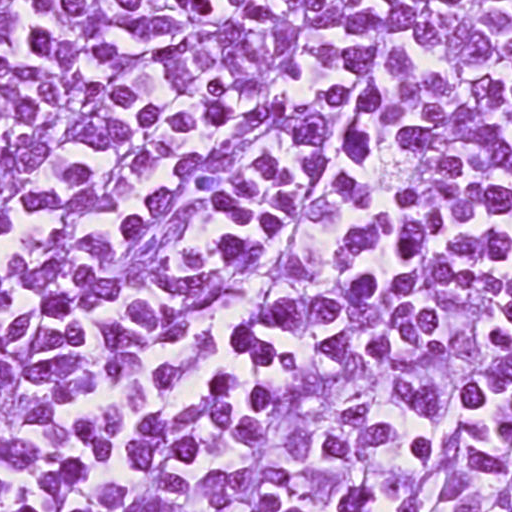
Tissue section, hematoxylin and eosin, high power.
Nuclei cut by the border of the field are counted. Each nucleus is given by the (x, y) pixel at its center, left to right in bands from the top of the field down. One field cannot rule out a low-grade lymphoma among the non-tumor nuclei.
Diffuse large B-cell lymphoma.
157 of 165 nuclei (95%) belong to lymphoma cells.
The typical tumor nucleus covers about 1.3 times the area of a non-tumor nucleus.
Tumor nuclei:
(7, 25), (39, 41), (42, 5), (67, 53), (73, 7), (103, 52), (129, 4), (130, 25), (182, 3), (201, 6)
(203, 60), (253, 10), (284, 34), (323, 14), (350, 3), (358, 58), (361, 21), (398, 63), (399, 17), (426, 33)
(450, 1), (476, 47), (495, 20), (506, 47), (3, 66), (25, 73), (25, 110), (49, 93), (91, 91), (122, 96)
(147, 115), (174, 65), (181, 122), (216, 88), (217, 112), (290, 66), (290, 122), (337, 95), (368, 98), (391, 113)
(409, 91), (433, 114), (437, 85), (493, 94), (8, 163), (24, 140), (35, 157), (75, 173), (102, 134), (144, 165)
(187, 165), (220, 161), (243, 185), (266, 166), (283, 178), (314, 166), (351, 190), (355, 142), (416, 139), (449, 166)
(488, 142), (5, 220), (40, 201), (90, 202), (97, 248), (132, 226), (161, 201), (231, 208), (231, 247), (269, 224)
(284, 202), (353, 247), (383, 223), (406, 197), (410, 239), (434, 221), (462, 245), (463, 211), (474, 192), (497, 199)
(498, 245), (15, 265), (57, 305), (83, 275), (98, 293), (142, 314), (192, 259), (284, 313), (298, 270), (320, 310)
(362, 303), (403, 284), (442, 273), (465, 278), (490, 283), (506, 310), (508, 287), (5, 374), (17, 328), (44, 341)
(52, 368), (74, 333), (84, 383), (118, 337), (121, 366), (166, 376), (173, 332), (263, 353), (335, 347), (353, 368)
(378, 347), (404, 323), (427, 320), (435, 347), (464, 347), (498, 373), (500, 339), (39, 414), (56, 436), (61, 392)
(83, 430), (112, 420), (136, 396), (151, 426), (221, 414), (222, 384), (249, 429), (260, 398), (298, 443), (335, 447)
(353, 415), (371, 439), (418, 398), (471, 396), (505, 431), (18, 452), (25, 508), (50, 483), (71, 470), (101, 448)
(110, 494), (135, 504), (141, 453), (157, 505), (172, 483), (184, 449), (215, 489), (240, 480), (267, 503), (275, 476)
(293, 509), (355, 498), (410, 504), (454, 485), (470, 502), (484, 461), (503, 499)
Non-tumor nuclei:
(230, 32), (208, 182), (183, 282), (207, 300), (287, 361), (190, 414), (21, 494), (420, 448)